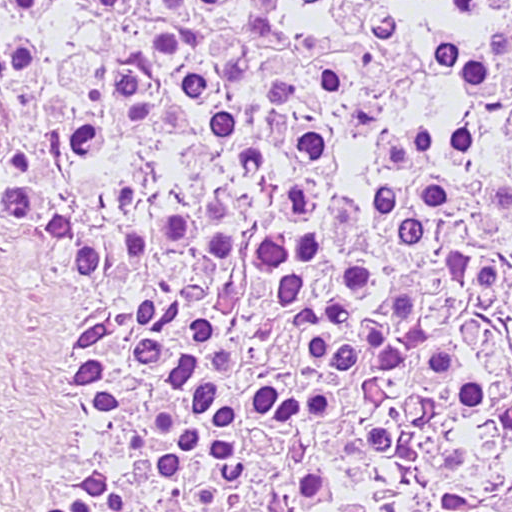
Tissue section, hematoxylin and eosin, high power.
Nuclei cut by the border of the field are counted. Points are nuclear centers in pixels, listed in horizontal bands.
The field holds 96 nuclei.
Nuclei:
(20, 58) (24, 3) (107, 2) (138, 61) (165, 43) (172, 3) (188, 35) (208, 1) (260, 25) (384, 26)
(445, 53) (461, 3) (497, 44) (128, 84) (138, 109) (193, 83) (221, 123) (235, 68) (279, 92) (329, 80)
(473, 71) (492, 106) (19, 160) (54, 148) (81, 138) (250, 157) (311, 143) (396, 153) (422, 140) (460, 138)
(15, 201) (57, 226) (125, 195) (134, 243) (175, 226) (217, 210) (219, 245) (271, 252) (297, 199) (306, 246)
(343, 211) (384, 200) (410, 231) (434, 194) (86, 260) (123, 317) (144, 311) (166, 316) (193, 292) (225, 298)
(288, 287) (306, 317) (336, 313) (356, 277) (401, 307) (457, 265) (486, 275) (88, 371) (92, 335) (147, 349)
(182, 370) (200, 329) (221, 360) (265, 330) (317, 345) (343, 357) (375, 336) (389, 357) (413, 336) (441, 361)
(105, 401) (137, 441) (163, 421) (189, 438) (203, 397) (224, 416) (264, 398) (287, 408) (319, 403) (373, 391)
(379, 439) (426, 410) (469, 394) (506, 417) (79, 506) (94, 483) (114, 501) (169, 464) (205, 495) (223, 448)
(231, 470) (275, 504) (297, 451) (310, 484) (405, 453) (450, 501)